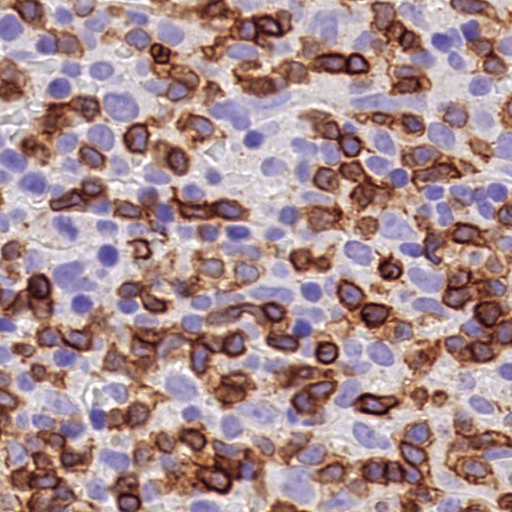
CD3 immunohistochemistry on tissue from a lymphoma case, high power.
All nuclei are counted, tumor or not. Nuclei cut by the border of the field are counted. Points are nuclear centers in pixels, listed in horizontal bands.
Positive:
(29, 10) (67, 43) (159, 53) (216, 8) (248, 30) (269, 25) (284, 18) (309, 48) (330, 61) (356, 63)
(383, 14) (395, 30) (407, 40) (469, 5) (482, 47) (10, 91) (11, 71) (85, 106) (162, 69) (176, 90)
(185, 76) (199, 124) (279, 82) (296, 72) (379, 117) (406, 70) (407, 84) (412, 122) (455, 116) (494, 64)
(35, 149) (90, 158) (90, 188) (137, 138) (178, 161) (325, 178) (329, 129) (350, 144) (351, 170) (421, 154)
(434, 172) (11, 249) (66, 202) (127, 208) (140, 248) (193, 210) (207, 232) (228, 210) (321, 219) (362, 194)
(366, 224) (433, 247) (468, 234) (505, 215) (18, 303) (38, 285) (41, 307) (128, 289) (151, 299) (212, 267)
(235, 309) (245, 273) (274, 310) (300, 258) (323, 262) (350, 293) (374, 313) (388, 270) (456, 296) (458, 278)
(488, 312) (493, 264) (4, 378) (28, 350) (38, 371) (50, 336) (76, 339) (113, 361) (139, 349) (169, 344)
(199, 356) (233, 343) (233, 378) (283, 342) (327, 353) (403, 331) (455, 343) (481, 351) (504, 332) (6, 398)
(56, 440) (114, 418) (137, 415) (165, 441) (192, 437) (229, 393) (263, 443) (298, 437) (301, 402) (320, 389)
(375, 403) (418, 435) (20, 479) (40, 460) (45, 481) (61, 493) (68, 459) (126, 483) (128, 503) (141, 456)
(214, 478) (224, 448) (246, 471) (312, 454) (331, 472) (373, 470) (394, 471) (411, 474) (473, 468) (473, 509)
(506, 500)
50% of the counted nuclei are positive (121 positive).